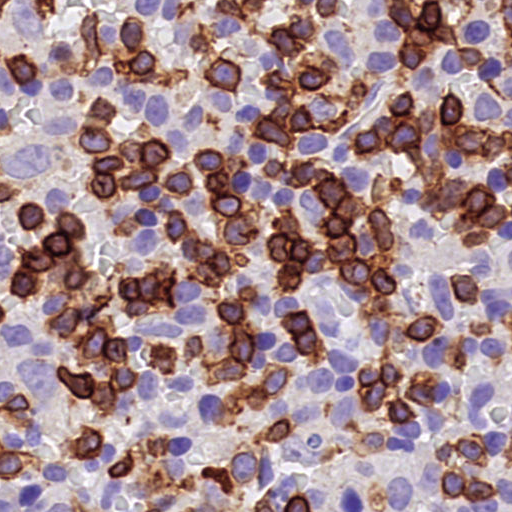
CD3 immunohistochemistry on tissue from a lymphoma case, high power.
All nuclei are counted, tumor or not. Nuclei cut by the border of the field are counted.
About 50% of the roughly 210 nuclei counted are positive.